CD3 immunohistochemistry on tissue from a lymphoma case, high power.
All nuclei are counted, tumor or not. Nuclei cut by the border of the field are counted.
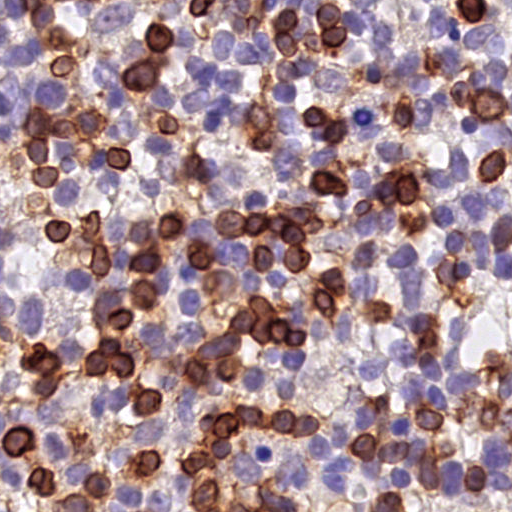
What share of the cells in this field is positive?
About 44%, of roughly 210 counted.